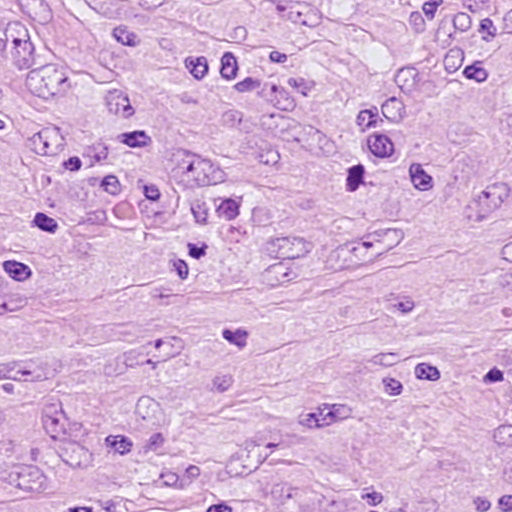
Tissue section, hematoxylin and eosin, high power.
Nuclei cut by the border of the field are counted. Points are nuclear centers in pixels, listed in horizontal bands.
The field holds 80 nuclei.
Nuclei:
(18, 45), (36, 9), (125, 36), (151, 3), (278, 55), (297, 11), (416, 21), (431, 7), (445, 31), (454, 59)
(461, 21), (475, 3), (487, 28), (508, 22), (1, 123), (46, 80), (118, 103), (196, 65), (228, 66), (238, 120)
(247, 83), (277, 96), (280, 126), (302, 84), (367, 118), (393, 109), (405, 78), (475, 72), (47, 141), (72, 162)
(96, 151), (111, 184), (133, 138), (152, 191), (191, 168), (269, 156), (316, 141), (354, 177), (380, 145), (420, 177)
(45, 222), (93, 217), (124, 210), (151, 211), (196, 248), (198, 210), (230, 207), (233, 233), (288, 247), (363, 249)
(487, 201), (507, 251), (11, 301), (16, 268), (180, 267), (278, 273), (400, 301), (30, 369), (153, 351), (221, 382)
(236, 337), (385, 357), (427, 372), (494, 374), (60, 422), (119, 443), (149, 412), (153, 441), (324, 414), (392, 386)
(503, 433), (23, 476), (72, 453), (81, 508), (178, 477), (218, 508), (252, 452), (371, 495), (480, 503), (505, 502)